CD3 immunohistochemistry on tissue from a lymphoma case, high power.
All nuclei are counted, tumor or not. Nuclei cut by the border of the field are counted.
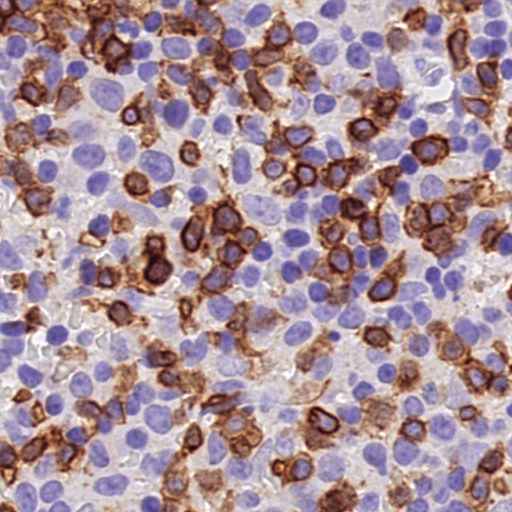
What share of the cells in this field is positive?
About 32%, of roughly 270 counted.